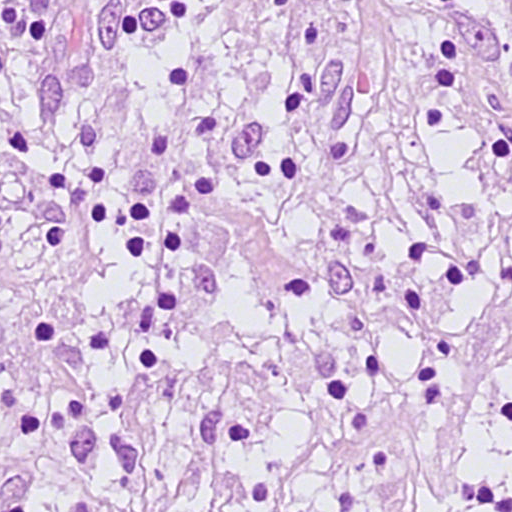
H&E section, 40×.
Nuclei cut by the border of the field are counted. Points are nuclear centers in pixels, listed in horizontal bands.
Nuclei:
(2, 53) (8, 14) (18, 28) (37, 29) (38, 5) (59, 26) (59, 47) (110, 22) (129, 23) (151, 18)
(177, 8) (279, 2) (310, 34) (341, 26) (447, 48) (477, 36) (49, 94) (81, 74) (178, 75) (205, 124)
(262, 80) (292, 101) (306, 81) (329, 80) (342, 107) (362, 82) (433, 116) (444, 77) (494, 102) (18, 141)
(56, 180) (87, 134) (96, 174) (142, 181) (159, 143) (202, 185) (247, 139) (262, 167) (288, 167) (337, 149)
(500, 147) (505, 130) (52, 235) (54, 213) (77, 195) (98, 211) (120, 218) (135, 245) (139, 211) (172, 241)
(179, 204) (338, 232) (354, 214) (367, 248) (416, 249) (432, 202) (467, 210) (146, 317) (166, 300) (204, 278)
(296, 286) (339, 277) (378, 283) (412, 299) (454, 274) (472, 266) (506, 272) (43, 331) (68, 354) (99, 340)
(147, 358) (289, 336) (325, 363) (356, 324) (371, 362) (426, 373) (443, 347) (7, 397) (28, 423) (56, 419)
(75, 408) (82, 442) (114, 441) (115, 402) (169, 385) (210, 426) (238, 432) (336, 389) (358, 421) (432, 393)
(507, 410) (13, 488) (16, 509) (123, 480) (127, 456) (158, 474) (259, 492) (346, 500) (379, 457) (468, 491)
(485, 494) (504, 505)
The field holds 102 nuclei.